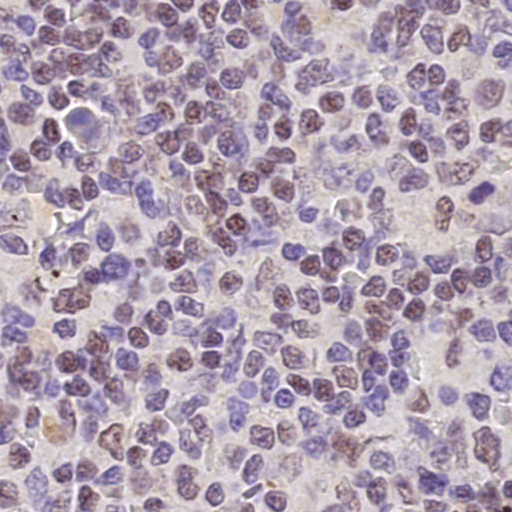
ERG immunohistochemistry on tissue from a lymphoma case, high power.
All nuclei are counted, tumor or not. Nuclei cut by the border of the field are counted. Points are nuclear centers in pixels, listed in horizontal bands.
Positive:
(6, 44), (24, 50), (36, 3), (48, 34), (54, 14), (58, 60), (77, 63), (82, 36), (98, 10), (110, 51)
(121, 28), (129, 5), (166, 14), (168, 60), (173, 33), (182, 3), (189, 30), (208, 12), (209, 42), (216, 62)
(231, 11), (237, 37), (249, 3), (254, 22), (282, 48), (303, 25), (341, 3), (369, 1), (385, 22), (407, 21)
(412, 1), (432, 37), (434, 3), (451, 6), (458, 37), (481, 2), (508, 3), (20, 112), (40, 71), (58, 97)
(75, 87), (82, 123), (97, 66), (149, 93), (164, 111), (193, 73), (194, 112), (213, 88), (216, 110), (232, 77)
(264, 110), (283, 126), (309, 120), (313, 74), (332, 101), (362, 95), (374, 127), (387, 97), (407, 121), (416, 75)
(436, 74), (450, 90), (456, 108), (489, 91), (19, 159), (39, 148), (51, 130), (86, 163), (88, 187), (116, 166)
(130, 150), (166, 141), (183, 132), (192, 153), (206, 133), (207, 178), (228, 143), (247, 182), (260, 130), (266, 167)
(278, 154), (281, 188), (397, 165), (414, 180), (418, 150), (425, 128), (436, 144), (454, 172), (459, 133), (490, 129)
(507, 129), (14, 242), (73, 197), (78, 252), (128, 230), (169, 234), (194, 205), (195, 248), (216, 202), (224, 241)
(237, 224), (264, 209), (352, 236), (376, 198), (380, 218), (386, 254), (443, 212), (483, 249), (71, 299), (91, 275)
(123, 313), (134, 289), (164, 308), (173, 259), (184, 281), (189, 305), (230, 282), (265, 271), (280, 319), (282, 297)
(307, 299), (309, 264), (327, 274), (330, 294), (332, 256), (373, 286), (377, 308), (394, 299), (400, 276), (408, 261)
(414, 309), (418, 283), (443, 291), (459, 279), (463, 315), (480, 276), (14, 371), (23, 354), (30, 380), (43, 359)
(64, 327), (66, 361), (96, 342), (98, 368), (138, 337), (154, 376), (155, 322), (179, 359), (183, 327), (209, 381)
(210, 358), (211, 337), (252, 363), (267, 340), (293, 356), (298, 383), (304, 328), (344, 376), (352, 331), (363, 358)
(376, 328), (378, 362), (454, 352), (6, 413), (32, 416), (63, 408), (76, 386), (88, 428), (112, 439), (113, 389)
(146, 433), (156, 399), (160, 424), (187, 442), (194, 403), (198, 422), (206, 436), (261, 436), (286, 432), (322, 389)
(347, 446), (353, 417), (419, 403), (453, 428), (487, 446), (7, 489), (17, 454), (62, 471), (63, 498), (85, 469)
(86, 497), (134, 455), (140, 479), (152, 503), (186, 480), (215, 494), (234, 453), (247, 507), (252, 468), (276, 499)
(291, 465), (334, 508), (347, 494), (361, 478), (377, 489), (382, 461), (404, 491), (434, 505), (440, 455), (460, 452)
(461, 492), (472, 508), (489, 496), (507, 488)
75% of the counted nuclei are positive (214 positive).